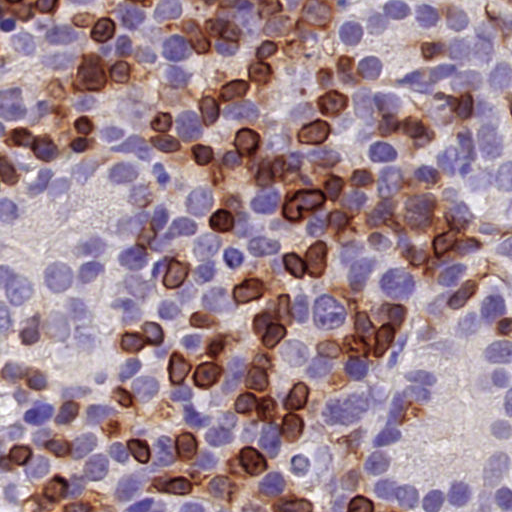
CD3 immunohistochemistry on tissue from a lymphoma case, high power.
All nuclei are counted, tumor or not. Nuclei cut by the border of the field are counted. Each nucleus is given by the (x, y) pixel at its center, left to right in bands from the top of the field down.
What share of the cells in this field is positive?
42% (88 positive).
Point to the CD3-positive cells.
(21, 9) (45, 5) (82, 19) (102, 29) (195, 35) (215, 26) (234, 32) (265, 49) (268, 7) (277, 26)
(315, 12) (344, 63) (428, 50) (82, 125) (90, 77) (120, 71) (162, 121) (208, 109) (234, 88) (259, 71)
(325, 77) (332, 101) (387, 125) (412, 127) (465, 107) (7, 171) (17, 135) (43, 148) (79, 144) (166, 143)
(202, 153) (232, 159) (245, 140) (277, 167) (313, 132) (333, 188) (362, 177) (145, 236) (220, 221) (302, 202)
(336, 220) (380, 212) (410, 249) (419, 210) (443, 242) (468, 246) (175, 274) (248, 291) (282, 309) (294, 265)
(316, 258) (396, 314) (464, 293) (28, 334) (33, 379) (132, 341) (152, 331) (178, 367) (201, 320) (207, 374)
(216, 346) (256, 378) (261, 320) (261, 361) (274, 335) (327, 348) (354, 345) (363, 324) (383, 338) (505, 325)
(58, 446) (66, 412) (111, 427) (121, 395) (185, 444) (245, 402) (265, 404) (291, 425) (297, 397) (20, 453)
(55, 487) (74, 506) (138, 449) (178, 484) (223, 487) (252, 461) (295, 505) (359, 504)